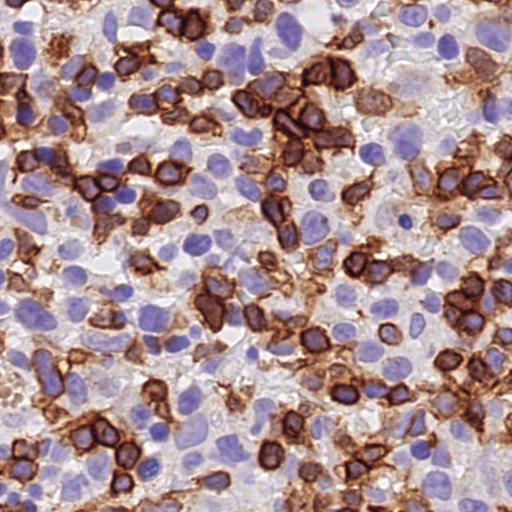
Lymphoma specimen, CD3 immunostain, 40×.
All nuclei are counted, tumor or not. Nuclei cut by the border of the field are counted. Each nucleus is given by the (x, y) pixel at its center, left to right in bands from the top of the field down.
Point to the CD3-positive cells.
(16, 2); (59, 46); (162, 2); (171, 20); (193, 25); (233, 24); (234, 2); (264, 5); (480, 60); (14, 82)
(23, 113); (71, 111); (85, 75); (126, 66); (140, 101); (166, 94); (171, 114); (189, 85); (202, 123); (211, 79)
(246, 102); (266, 84); (288, 124); (312, 117); (314, 74); (341, 74); (374, 100); (26, 161); (46, 154); (87, 186)
(108, 182); (140, 164); (167, 173); (293, 153); (334, 139); (357, 191); (421, 177); (449, 179); (472, 181); (490, 191)
(504, 146); (508, 180); (23, 240); (31, 201); (106, 224); (140, 226); (165, 211); (199, 213); (272, 210); (287, 235)
(448, 220); (102, 317); (142, 262); (210, 310); (218, 286); (233, 314); (254, 316); (267, 260); (355, 263); (379, 271)
(458, 301); (472, 283); (503, 291); (46, 372); (76, 356); (205, 349); (295, 322); (313, 378); (314, 340); (389, 333)
(447, 359); (471, 322); (475, 369); (39, 400); (53, 413); (83, 437); (104, 432); (155, 389); (293, 423); (344, 393)
(398, 393); (447, 403); (22, 470); (25, 449); (121, 482); (127, 454); (158, 505); (217, 481); (270, 453); (309, 471)
(351, 496); (355, 469); (374, 452)
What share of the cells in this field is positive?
48% (93 positive).